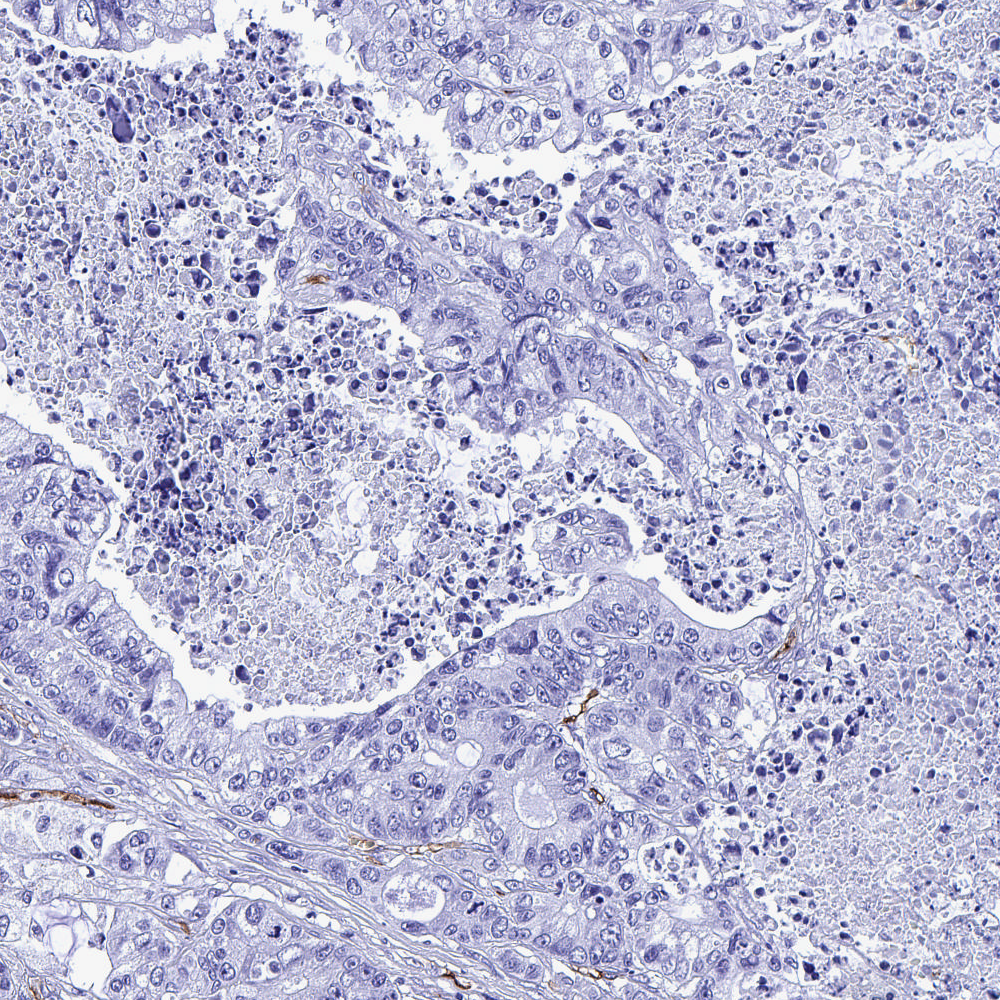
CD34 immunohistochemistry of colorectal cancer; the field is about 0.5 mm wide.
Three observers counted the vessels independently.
The field holds about 6 CD34-positive vessels, or roughly 20 per mm². The observers' counts ran from 1 to 7.